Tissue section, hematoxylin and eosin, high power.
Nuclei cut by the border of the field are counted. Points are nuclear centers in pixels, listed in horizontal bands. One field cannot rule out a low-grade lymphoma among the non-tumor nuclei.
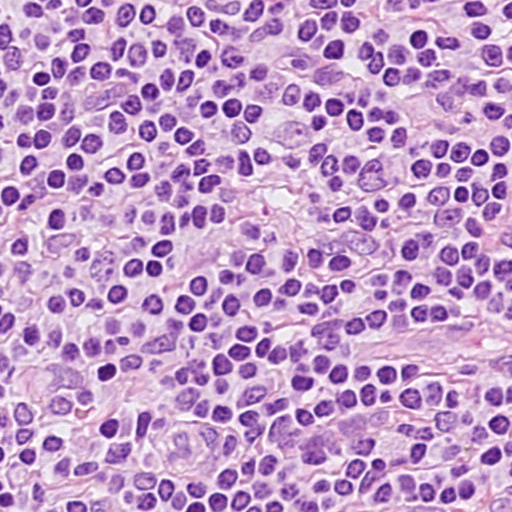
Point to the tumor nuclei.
None.
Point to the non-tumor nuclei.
(4, 35); (13, 57); (24, 33); (32, 9); (41, 40); (53, 3); (55, 26); (70, 15); (75, 35); (79, 52)
(82, 2); (92, 15); (106, 2); (117, 48); (125, 14); (137, 56); (146, 14); (158, 48); (175, 25); (185, 48)
(195, 15); (201, 58); (222, 6); (226, 28); (232, 57); (253, 11); (257, 35); (272, 25); (276, 8); (294, 63)
(307, 29); (316, 42); (322, 3); (328, 19); (333, 49); (347, 2); (349, 22); (365, 51); (376, 63); (380, 36)
(391, 5); (396, 54); (413, 3); (418, 39); (426, 57); (429, 0); (447, 42); (474, 8); (480, 30); (491, 54)
(507, 10); (508, 53); (0, 122); (2, 87); (11, 98); (24, 114); (31, 93); (40, 78); (45, 110); (49, 92)
(57, 67); (66, 112); (76, 74); (100, 70); (106, 95); (116, 122); (121, 72); (131, 104); (133, 77); (149, 91)
(153, 106); (166, 79); (167, 121); (184, 79); (193, 98); (208, 108); (220, 88); (231, 107); (237, 80); (252, 113)
(258, 72); (266, 92); (291, 95); (311, 100); (318, 121); (327, 74); (333, 106); (349, 96); (354, 119); (363, 97)
(380, 95); (382, 115); (390, 76); (411, 75); (437, 77); (444, 100); (445, 126); (459, 86); (468, 117); (478, 88)
(492, 110); (501, 85); (507, 121); (23, 140); (27, 164); (37, 184); (41, 138); (55, 178); (71, 136); (74, 161)
(76, 183); (91, 143); (96, 188); (114, 175); (134, 161); (138, 179); (147, 130); (163, 190); (166, 154); (179, 171)
(183, 135); (184, 185); (196, 147); (200, 166); (208, 183); (223, 162); (239, 132); (244, 162); (261, 155); (290, 161)
(291, 134); (316, 152); (329, 165); (334, 183); (349, 163); (371, 167); (371, 183); (375, 134); (398, 137); (417, 149)
(421, 168); (438, 147); (442, 169); (460, 151); (463, 172); (479, 157); (498, 170); (499, 145); (499, 189); (9, 195)
(19, 246); (25, 202); (56, 219); (58, 242); (81, 254); (86, 211); (108, 219); (129, 214); (137, 243); (148, 216)
(162, 247); (167, 222); (179, 201); (184, 219); (198, 216); (216, 213); (226, 194); (249, 229); (264, 210); (269, 236)
(314, 197); (318, 213); (331, 247); (341, 213); (359, 241); (366, 218); (381, 204); (394, 217); (407, 200); (409, 249)
(424, 237); (438, 196); (447, 216); (449, 254); (461, 193); (469, 250); (473, 227); (478, 194); (490, 210); (506, 236)
(23, 271); (56, 303); (68, 271); (76, 297); (94, 304); (102, 266); (117, 293); (133, 267); (153, 267); (153, 304)
(170, 261); (184, 304); (198, 286); (213, 297); (214, 319); (225, 276); (230, 304); (237, 257); (239, 278); (255, 263)
(262, 296); (279, 303); (288, 260); (290, 287); (307, 308); (310, 290); (315, 257); (328, 293); (332, 309); (339, 262)
(347, 285); (376, 318); (378, 279); (379, 294); (397, 304); (400, 281); (419, 291); (419, 312); (437, 312); (442, 275)
(453, 308); (455, 292); (465, 276); (481, 264); (482, 289); (495, 303); (502, 269); (508, 284); (508, 311); (3, 362)
(6, 322); (31, 334); (54, 338); (63, 377); (69, 353); (91, 347); (105, 372); (109, 346); (110, 324); (122, 340)
(129, 362); (138, 329); (154, 364); (160, 343); (167, 382); (174, 324); (181, 375); (187, 343); (196, 365); (197, 322)
(200, 379); (212, 340); (221, 365); (238, 352); (246, 333); (247, 369); (262, 347); (267, 326); (277, 354); (297, 350)
(301, 382); (302, 367); (321, 363); (326, 327); (330, 341); (338, 373); (354, 325); (361, 372); (387, 374); (398, 322)
(407, 371); (460, 326); (466, 368); (503, 365); (2, 389); (4, 418); (6, 437); (22, 413); (23, 435); (52, 443)
(60, 405); (81, 412); (83, 396); (109, 428); (142, 423); (158, 423); (180, 439); (186, 398); (201, 408); (208, 435)
(220, 385); (221, 413); (229, 444); (248, 417); (251, 395); (254, 432); (274, 406); (287, 445); (303, 416); (324, 408)
(330, 441); (347, 398); (352, 425); (363, 446); (368, 394); (378, 418); (385, 396); (405, 428); (410, 398); (423, 433)
(433, 393); (444, 420); (451, 399); (466, 417); (478, 432); (494, 395); (499, 423); (508, 394); (508, 447); (1, 453)
(6, 499); (16, 475); (27, 455); (37, 492); (62, 466); (75, 506); (85, 468); (100, 505); (115, 483); (117, 451)
(127, 496); (144, 480); (145, 501); (165, 489); (171, 457); (178, 500); (184, 453); (195, 507); (196, 489); (215, 452)
(217, 501); (226, 478); (240, 500); (248, 466); (253, 509); (261, 491); (267, 464); (273, 506); (284, 472); (288, 491)
(305, 505); (313, 451); (321, 486); (328, 501); (342, 486); (355, 468); (368, 479); (377, 464); (383, 492); (396, 461)
(407, 486); (417, 452); (426, 491); (447, 495); (450, 451); (457, 470); (465, 488); (490, 455); (501, 505)
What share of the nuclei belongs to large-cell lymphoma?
None of the 379 nuclei belongs to large-cell lymphoma.